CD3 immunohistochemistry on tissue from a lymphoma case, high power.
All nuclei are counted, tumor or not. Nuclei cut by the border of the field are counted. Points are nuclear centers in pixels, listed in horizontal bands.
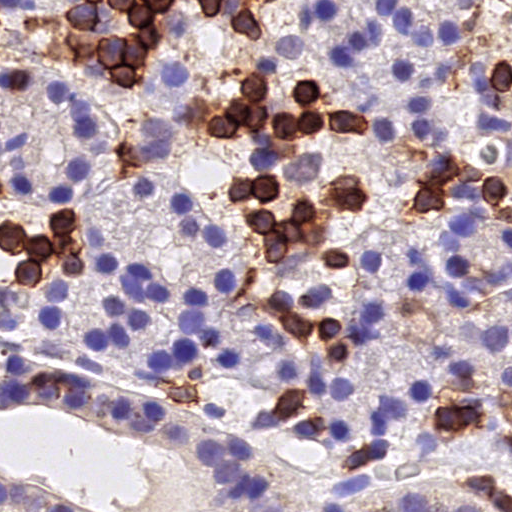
32% of the counted nuclei are positive (54 positive).
Positive:
(83, 16) (94, 0) (109, 50) (121, 4) (133, 50) (139, 15) (147, 35) (158, 4) (209, 6) (246, 24)
(19, 78) (123, 75) (221, 126) (237, 110) (254, 86) (256, 117) (284, 124) (305, 91) (309, 122) (346, 121)
(501, 75) (239, 189) (265, 187) (469, 174) (493, 189) (12, 237) (41, 246) (62, 221) (63, 246) (260, 220)
(273, 247) (288, 230) (302, 210) (346, 197) (426, 200) (28, 272) (73, 265) (280, 300) (303, 301) (335, 258)
(43, 378) (194, 373) (296, 324) (328, 327) (338, 351) (178, 391) (288, 403) (316, 422) (446, 418) (466, 413)
(506, 404) (356, 458) (480, 485) (503, 501)